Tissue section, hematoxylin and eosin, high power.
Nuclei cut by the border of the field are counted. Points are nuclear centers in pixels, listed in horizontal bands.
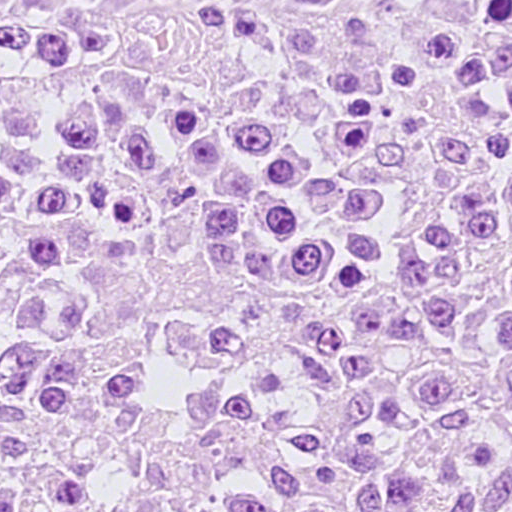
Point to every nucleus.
(13, 36), (52, 49), (90, 40), (210, 15), (244, 25), (303, 39), (354, 28), (439, 46), (498, 9), (501, 59)
(79, 127), (112, 112), (184, 121), (346, 82), (358, 107), (403, 75), (409, 125), (470, 72), (477, 107), (77, 166)
(140, 152), (204, 151), (253, 137), (280, 170), (319, 186), (353, 137), (389, 153), (454, 150), (497, 145), (42, 249)
(51, 199), (98, 194), (121, 212), (220, 223), (280, 219), (354, 204), (361, 246), (437, 236), (482, 224), (30, 312)
(71, 314), (254, 260), (291, 311), (305, 259), (349, 276), (365, 319), (413, 271), (439, 310), (446, 266), (16, 358)
(16, 383), (58, 370), (220, 338), (269, 383), (311, 329), (315, 369), (329, 341), (356, 365), (401, 327), (505, 329)
(10, 414), (13, 446), (51, 398), (120, 384), (237, 408), (305, 441), (359, 408), (364, 438), (388, 410), (435, 390)
(453, 419), (5, 507), (69, 491), (245, 505), (283, 481), (325, 474), (362, 461), (369, 498), (402, 487), (447, 470)
(464, 503), (481, 454), (498, 491)
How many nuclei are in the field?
The field holds 83 nuclei.